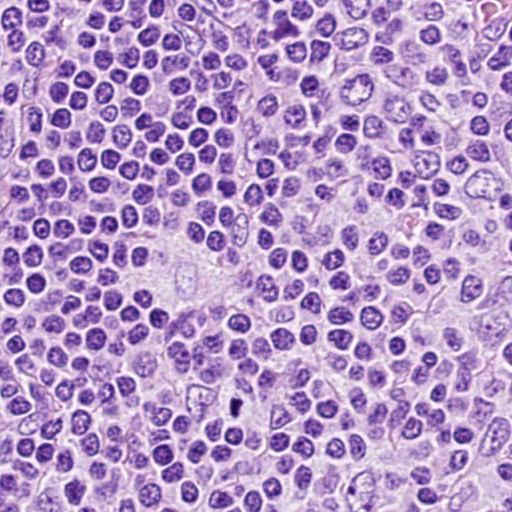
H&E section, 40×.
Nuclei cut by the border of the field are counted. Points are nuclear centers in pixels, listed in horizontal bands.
The field holds 380 nuclei.
Nuclei:
(11, 18), (16, 39), (34, 53), (37, 5), (37, 21), (53, 34), (63, 10), (86, 39), (95, 19), (102, 59)
(112, 5), (115, 24), (131, 56), (136, 2), (137, 17), (149, 34), (150, 58), (156, 8), (171, 42), (181, 60)
(186, 11), (189, 36), (205, 5), (205, 24), (211, 60), (220, 40), (225, 2), (235, 61), (242, 34), (262, 8)
(263, 37), (267, 59), (283, 26), (296, 51), (301, 9), (318, 50), (319, 2), (326, 24), (340, 63), (354, 37)
(357, 7), (380, 14), (380, 55), (382, 38), (393, 26), (410, 52), (430, 34), (433, 11), (453, 54), (458, 28)
(479, 55), (488, 9), (495, 27), (500, 57), (510, 34), (10, 93), (15, 66), (30, 87), (34, 118), (58, 91)
(61, 118), (66, 68), (77, 100), (84, 79), (103, 92), (109, 113), (118, 76), (130, 106), (138, 83), (143, 121)
(168, 64), (179, 85), (180, 119), (188, 103), (200, 81), (206, 115), (221, 80), (226, 106), (238, 88), (267, 104)
(272, 73), (291, 75), (294, 114), (309, 83), (315, 112), (325, 98), (349, 122), (356, 89), (373, 126), (396, 108)
(401, 75), (417, 120), (428, 101), (437, 75), (451, 99), (460, 68), (478, 125), (479, 99), (507, 82), (6, 135)
(18, 171), (28, 149), (44, 167), (53, 138), (58, 187), (66, 164), (72, 137), (75, 190), (86, 158), (95, 131)
(98, 184), (109, 158), (121, 135), (121, 188), (128, 169), (139, 148), (148, 171), (154, 131), (158, 156), (162, 191)
(172, 177), (173, 141), (185, 162), (198, 136), (201, 182), (206, 153), (223, 137), (225, 161), (226, 187), (250, 128)
(264, 167), (267, 145), (270, 186), (290, 185), (291, 157), (296, 139), (315, 173), (321, 143), (322, 190), (335, 165)
(345, 142), (363, 155), (375, 189), (381, 166), (406, 137), (406, 178), (424, 162), (431, 137), (439, 186), (451, 138)
(458, 164), (477, 149), (481, 185), (508, 129), (18, 193), (20, 233), (26, 212), (32, 255), (39, 192), (41, 227)
(57, 251), (60, 208), (62, 228), (75, 244), (87, 223), (98, 248), (102, 204), (108, 224), (119, 254), (128, 215)
(142, 193), (151, 215), (159, 255), (170, 219), (179, 197), (195, 231), (206, 211), (216, 240), (226, 215), (232, 254)
(240, 229), (253, 194), (264, 238), (270, 215), (298, 224), (308, 238), (324, 232), (350, 236), (360, 203), (377, 242)
(395, 197), (399, 251), (419, 255), (421, 197), (434, 228), (446, 210), (471, 237), (490, 225), (505, 201), (508, 221)
(510, 244), (10, 257), (13, 296), (14, 275), (35, 282), (48, 300), (61, 273), (70, 303), (76, 284), (80, 265)
(93, 293), (93, 313), (107, 276), (111, 299), (129, 313), (139, 256), (142, 298), (157, 317), (186, 279), (201, 318)
(217, 311), (245, 277), (266, 287), (277, 257), (281, 313), (293, 288), (298, 261), (311, 302), (332, 258), (339, 280)
(340, 315), (350, 298), (369, 291), (371, 317), (400, 275), (401, 311), (418, 287), (431, 274), (450, 267), (470, 288)
(505, 289), (5, 370), (9, 324), (15, 343), (24, 362), (29, 321), (37, 346), (46, 376), (53, 323), (57, 356)
(73, 337), (79, 381), (80, 320), (80, 362), (96, 338), (96, 371), (110, 321), (116, 347), (138, 333), (144, 363)
(174, 348), (182, 362), (187, 329), (207, 346), (207, 376), (237, 347), (238, 322), (247, 366), (261, 348), (267, 378)
(282, 338), (301, 377), (308, 333), (336, 361), (340, 337), (356, 371), (363, 350), (376, 377), (396, 345), (401, 365)
(420, 373), (429, 358), (443, 369), (452, 338), (462, 379), (468, 359), (494, 321), (507, 352), (8, 390), (19, 405)
(25, 446), (33, 422), (37, 391), (51, 428), (64, 389), (79, 420), (85, 395), (90, 443), (108, 398), (113, 431)
(126, 385), (133, 400), (133, 442), (149, 406), (157, 435), (161, 416), (165, 396), (180, 424), (198, 400), (214, 428)
(233, 435), (235, 406), (243, 385), (253, 442), (278, 416), (279, 440), (299, 401), (303, 446), (312, 427), (327, 408)
(335, 447), (346, 420), (356, 446), (357, 400), (376, 432), (378, 414), (397, 393), (400, 409), (412, 428), (422, 408)
(435, 417), (438, 392), (445, 434), (456, 404), (463, 435), (480, 411), (492, 387), (494, 436), (5, 449), (8, 508)
(9, 482), (25, 468), (45, 451), (48, 499), (64, 460), (74, 490), (86, 509), (97, 469), (105, 489), (111, 453)
(115, 473), (126, 505), (138, 461), (139, 480), (150, 494), (162, 455), (168, 509), (173, 471), (188, 491), (196, 450)
(204, 473), (219, 499), (220, 452), (223, 475), (234, 509), (238, 490), (242, 467), (252, 501), (271, 487), (284, 463)
(302, 475), (330, 503), (331, 480), (363, 487), (391, 480), (420, 475), (427, 495), (457, 459), (459, 498), (504, 470)